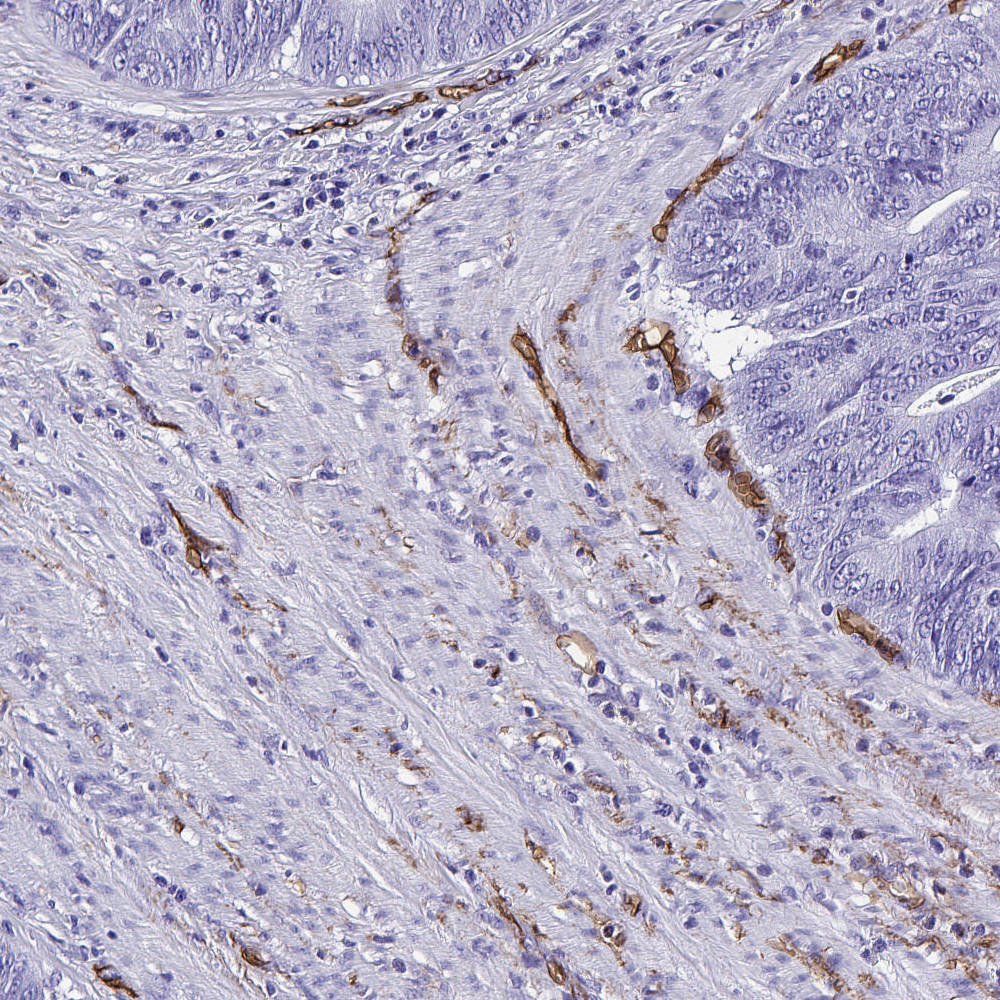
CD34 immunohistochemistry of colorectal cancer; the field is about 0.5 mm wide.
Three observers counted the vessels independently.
The field holds about 33 CD34-positive vessels, or roughly 130 per mm². The observers' counts ran from 9 to 38.